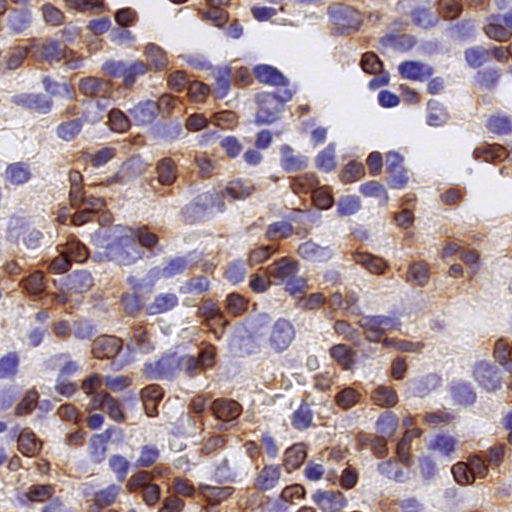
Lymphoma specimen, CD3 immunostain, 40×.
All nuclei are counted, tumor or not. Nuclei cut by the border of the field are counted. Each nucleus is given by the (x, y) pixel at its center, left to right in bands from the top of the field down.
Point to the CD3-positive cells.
(2, 5), (17, 56), (50, 49), (51, 13), (84, 4), (126, 16), (155, 56), (177, 1), (214, 15), (219, 1)
(371, 62), (449, 8), (497, 32), (499, 53), (95, 86), (118, 120), (166, 103), (177, 79), (195, 121), (197, 90)
(224, 118), (242, 77), (408, 94), (75, 188), (102, 155), (165, 171), (204, 166), (240, 188), (303, 182), (350, 172)
(373, 162), (490, 153), (62, 215), (74, 248), (82, 217), (106, 217), (148, 239), (258, 255), (322, 197), (404, 217)
(449, 248), (451, 196), (468, 255), (12, 267), (33, 283), (59, 264), (206, 306), (236, 303), (259, 282), (282, 266)
(314, 300), (370, 260), (417, 272), (455, 270), (60, 329), (92, 382), (106, 345), (192, 366), (208, 356), (216, 323)
(341, 327), (342, 353), (374, 334), (397, 367), (403, 343), (501, 350), (27, 402), (29, 443), (66, 388), (68, 412)
(76, 437), (108, 405), (151, 398), (200, 404), (212, 444), (226, 408), (347, 397), (362, 439), (378, 447), (383, 395)
(406, 445), (439, 416), (510, 437), (41, 491), (138, 481), (151, 494), (161, 471), (172, 504), (183, 485), (215, 492)
(292, 493), (294, 456), (305, 508), (348, 477), (461, 473), (477, 465), (495, 453)
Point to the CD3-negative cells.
(18, 19), (100, 25), (122, 37), (195, 60), (235, 29), (261, 12), (343, 31), (344, 14), (398, 41), (423, 17)
(476, 55), (508, 18), (33, 101), (57, 88), (114, 68), (134, 73), (144, 112), (221, 80), (269, 75), (269, 106)
(379, 80), (387, 98), (415, 70), (435, 85), (435, 112), (487, 77), (498, 123), (18, 172), (69, 128), (131, 169)
(165, 129), (231, 146), (252, 155), (263, 138), (291, 158), (318, 135), (325, 158), (373, 189), (391, 159), (397, 178)
(33, 239), (107, 234), (123, 251), (201, 207), (279, 229), (306, 216), (314, 251), (349, 204), (76, 280), (131, 303)
(162, 304), (175, 266), (195, 285), (235, 272), (296, 286), (9, 363), (36, 336), (67, 368), (84, 327), (117, 382)
(124, 357), (164, 367), (247, 334), (282, 334), (375, 321), (487, 374), (2, 425), (45, 405), (94, 420), (99, 446)
(302, 417), (386, 424), (406, 421), (421, 385), (443, 443), (463, 391), (507, 421), (2, 454), (107, 494), (119, 465)
(147, 456), (268, 477), (313, 471), (328, 499), (392, 470), (426, 467)
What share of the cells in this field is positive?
53%: 97 of 183.